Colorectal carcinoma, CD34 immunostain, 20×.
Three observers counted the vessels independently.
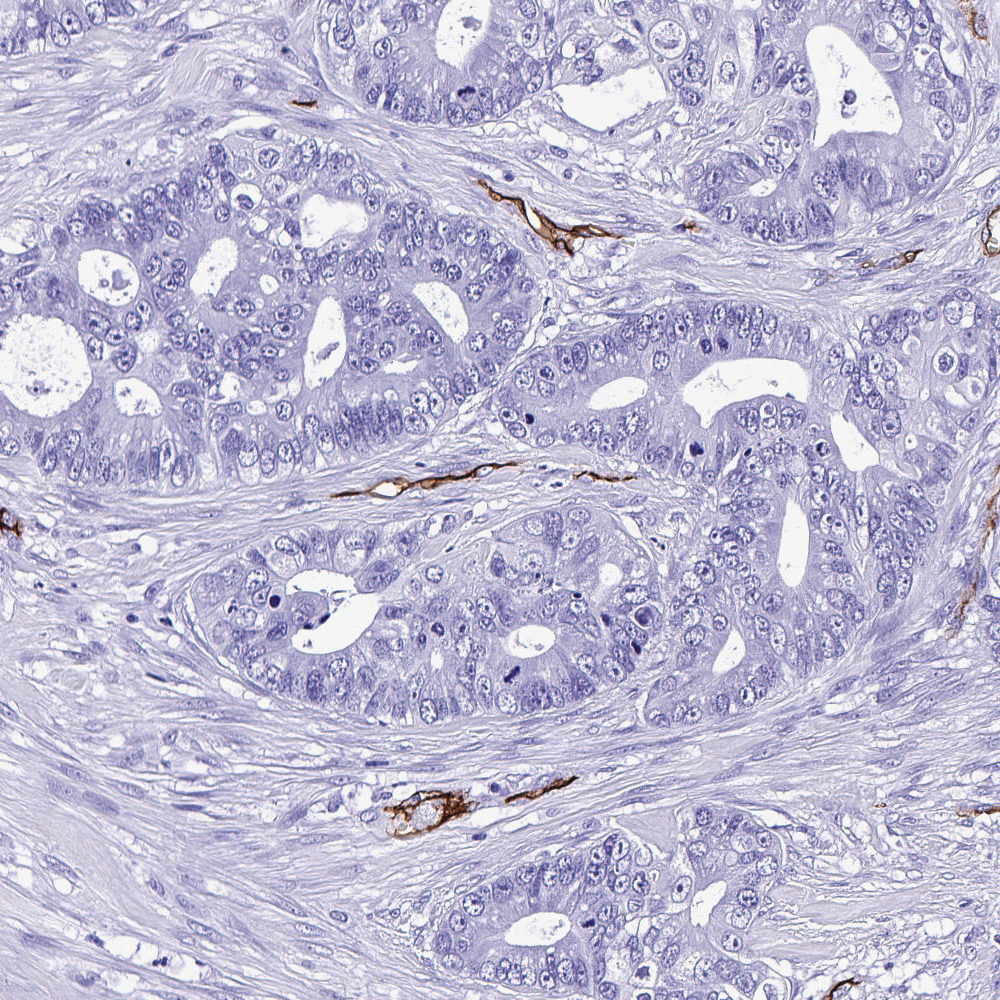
Vessel count, median: 14
Range across observers: 10 to 16
Microvessel density: about 60 per mm²